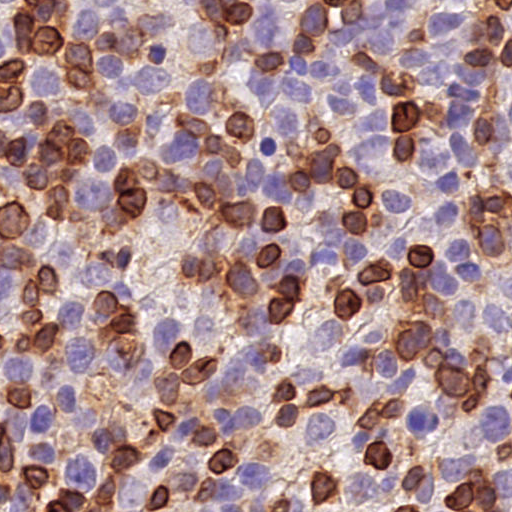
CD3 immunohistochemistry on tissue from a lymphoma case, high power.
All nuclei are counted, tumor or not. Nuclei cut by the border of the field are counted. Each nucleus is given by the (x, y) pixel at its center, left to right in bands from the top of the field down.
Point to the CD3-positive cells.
(23, 30) (44, 12) (47, 40) (78, 55) (106, 40) (129, 42) (152, 24) (156, 51) (210, 6) (238, 12)
(269, 60) (301, 43) (314, 19) (334, 2) (351, 11) (364, 61) (414, 35) (478, 57) (494, 29) (503, 2)
(506, 53) (10, 69) (10, 100) (37, 112) (78, 76) (153, 122) (194, 123) (206, 67) (240, 126) (390, 85)
(405, 115) (434, 112) (15, 150) (35, 176) (48, 153) (60, 133) (77, 151) (125, 179) (127, 144) (148, 170)
(174, 183) (221, 149) (224, 186) (300, 180) (321, 135) (323, 163) (346, 177) (404, 147) (483, 130) (12, 219)
(108, 215) (132, 199) (204, 193) (239, 212) (267, 254) (273, 218) (354, 221) (362, 197) (375, 220) (420, 255)
(476, 208) (490, 239) (494, 204) (15, 257) (30, 293) (31, 317) (48, 278) (104, 302) (123, 256) (189, 264)
(205, 268) (241, 279) (279, 309) (288, 286) (346, 303) (372, 274) (375, 292) (408, 284) (423, 277) (432, 304)
(1, 340) (22, 343) (45, 335) (122, 323) (199, 371) (272, 352) (369, 359) (413, 340) (433, 358) (453, 382)
(479, 379) (20, 395) (101, 438) (118, 433) (162, 418) (168, 387) (204, 435) (283, 391) (286, 415) (319, 396)
(370, 416) (392, 408) (470, 403) (3, 494) (5, 453) (35, 476) (56, 507) (71, 496) (106, 490) (124, 457)
(158, 497) (205, 490) (221, 461) (281, 506) (320, 487) (378, 455) (407, 509) (413, 475) (459, 496) (485, 496)
(505, 450)
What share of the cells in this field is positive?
57% (121 positive).